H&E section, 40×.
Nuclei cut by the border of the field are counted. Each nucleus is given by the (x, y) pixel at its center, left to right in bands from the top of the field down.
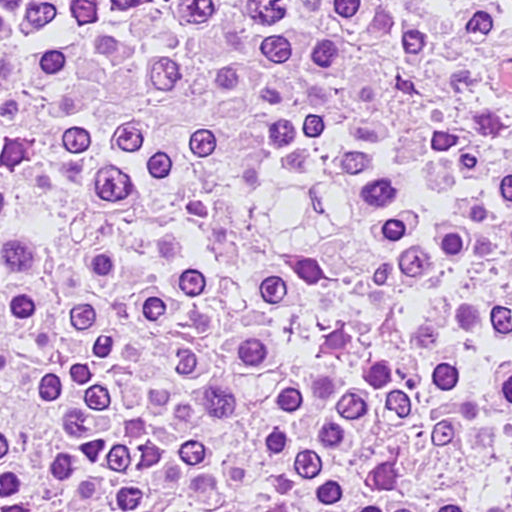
The field holds 115 nuclei.
Nuclei:
(3, 28) (10, 4) (40, 13) (51, 61) (83, 11) (104, 44) (126, 3) (195, 9) (234, 39) (264, 10)
(275, 47) (311, 4) (324, 52) (346, 6) (381, 20) (412, 41) (479, 23) (4, 68) (8, 107) (164, 73)
(227, 76) (270, 95) (312, 125) (316, 94) (366, 94) (404, 84) (460, 81) (486, 121) (505, 77) (13, 152)
(42, 180) (71, 168) (76, 138) (112, 183) (129, 139) (158, 164) (202, 142) (250, 175) (282, 134) (296, 158)
(354, 161) (366, 134) (378, 191) (442, 139) (467, 159) (506, 187) (1, 201) (16, 255) (165, 248) (196, 208)
(314, 201) (393, 228) (451, 243) (477, 212) (481, 247) (22, 305) (81, 316) (102, 263) (152, 307) (190, 282)
(272, 288) (307, 270) (380, 273) (413, 260) (466, 315) (501, 318) (2, 361) (42, 339) (79, 373) (102, 345)
(184, 359) (198, 320) (252, 351) (335, 338) (378, 375) (388, 323) (425, 335) (444, 375) (2, 445) (49, 387)
(74, 422) (97, 397) (134, 427) (157, 396) (183, 411) (218, 401) (275, 442) (289, 398) (322, 386) (329, 434)
(350, 405) (397, 401) (441, 433) (468, 409) (507, 389) (8, 483) (14, 508) (61, 466) (85, 488) (92, 448)
(118, 457) (127, 498) (147, 455) (172, 472) (190, 451) (201, 481) (235, 472) (278, 507) (282, 484) (307, 463)
(328, 491) (370, 508) (382, 476) (401, 509) (449, 508)